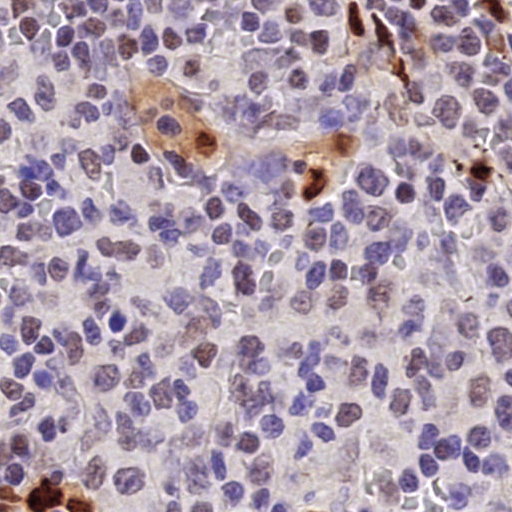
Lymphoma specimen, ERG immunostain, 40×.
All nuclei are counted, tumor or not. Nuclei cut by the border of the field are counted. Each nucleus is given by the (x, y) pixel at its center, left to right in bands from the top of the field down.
Positive:
(4, 15); (14, 36); (20, 6); (29, 26); (42, 43); (43, 5); (60, 60); (63, 35); (73, 9); (81, 54)
(94, 26); (97, 4); (98, 59); (109, 51); (117, 17); (126, 46); (154, 5); (170, 38); (179, 8); (194, 34)
(249, 21); (259, 55); (264, 4); (269, 32); (292, 15); (297, 36); (318, 41); (324, 7); (354, 19); (376, 4)
(381, 32); (395, 16); (405, 42); (416, 3); (441, 41); (443, 16); (468, 41); (494, 8); (495, 41); (509, 39)
(8, 72); (21, 109); (44, 92); (73, 119); (88, 110); (95, 91); (118, 102); (129, 119); (147, 115); (157, 64)
(166, 102); (168, 125); (189, 103); (190, 67); (228, 115); (241, 101); (257, 80); (283, 121); (298, 77); (327, 84)
(347, 77); (389, 100); (397, 66); (397, 115); (414, 92); (423, 119); (447, 110); (460, 71); (484, 100); (496, 64)
(4, 130); (29, 190); (69, 144); (89, 162); (120, 138); (138, 154); (156, 177); (177, 162); (204, 143); (204, 181)
(288, 188); (299, 166); (313, 183); (346, 143); (372, 180); (396, 147); (414, 146); (436, 163); (436, 187); (469, 129)
(475, 189); (480, 171); (6, 200); (24, 231); (44, 230); (104, 247); (126, 250); (155, 255); (214, 208); (222, 233)
(248, 216); (281, 219); (315, 239); (376, 218); (404, 192); (447, 244); (498, 219); (12, 256); (20, 291); (57, 268)
(99, 289); (101, 307); (145, 306); (177, 299); (210, 310); (243, 277); (265, 280); (266, 303); (275, 257); (302, 302)
(337, 269); (337, 297); (368, 271); (378, 294); (399, 261); (413, 305); (496, 275); (509, 306); (29, 328); (43, 345)
(57, 363); (74, 346); (106, 377); (116, 347); (134, 380); (136, 335); (163, 345); (185, 366); (194, 330); (204, 352)
(250, 346); (292, 350); (333, 331); (357, 370); (407, 328); (415, 362); (435, 366); (453, 360); (468, 324); (499, 343)
(508, 376); (10, 387); (19, 444); (22, 404); (66, 388); (88, 439); (101, 418); (123, 422); (127, 441); (150, 437)
(162, 392); (192, 436); (223, 433); (239, 389); (248, 442); (258, 399); (346, 414); (399, 400); (424, 392); (447, 447)
(478, 389); (479, 436); (504, 411); (4, 453); (8, 494); (13, 473); (44, 496); (56, 477); (78, 505); (94, 473)
(128, 480); (173, 506); (196, 475); (201, 506); (260, 497); (261, 469); (337, 506); (349, 451); (390, 491); (409, 503)
(431, 504)
73% of the counted nuclei are positive (191 positive).